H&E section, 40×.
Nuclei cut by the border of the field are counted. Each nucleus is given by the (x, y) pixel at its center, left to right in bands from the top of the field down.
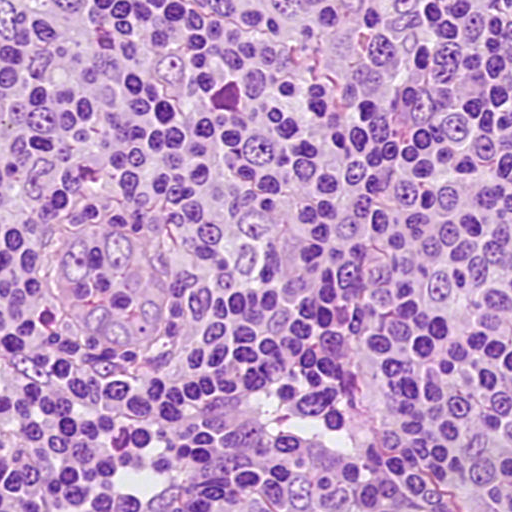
The field holds 353 nuclei.
Nuclei:
(7, 19) (10, 54) (22, 29) (40, 62) (41, 28) (60, 51) (68, 4) (96, 14) (103, 2) (103, 37)
(105, 62) (120, 9) (122, 26) (127, 48) (142, 10) (155, 2) (158, 37) (173, 11) (195, 19) (196, 40)
(197, 59) (213, 29) (213, 49) (221, 6) (232, 58) (233, 35) (246, 48) (251, 17) (267, 54) (272, 25)
(286, 6) (306, 31) (327, 15) (371, 17) (379, 49) (404, 5) (406, 20) (410, 41) (422, 56) (432, 11)
(446, 29) (448, 53) (459, 7) (472, 61) (473, 25) (492, 45) (494, 25) (507, 2) (508, 29) (7, 77)
(17, 109) (38, 95) (42, 120) (64, 95) (67, 119) (83, 108) (89, 74) (112, 118) (132, 83) (139, 105)
(151, 92) (163, 111) (170, 69) (200, 82) (220, 118) (225, 96) (238, 121) (254, 83) (274, 115) (285, 87)
(315, 89) (317, 107) (332, 119) (349, 93) (360, 72) (366, 109) (373, 82) (409, 95) (423, 108) (443, 96)
(445, 73) (455, 126) (472, 107) (486, 121) (494, 66) (497, 94) (504, 121) (10, 168) (19, 149) (36, 176)
(40, 143) (63, 153) (69, 182) (81, 135) (87, 173) (118, 160) (122, 131) (128, 184) (135, 156) (137, 132)
(155, 139) (160, 182) (173, 137) (173, 159) (178, 178) (196, 149) (199, 174) (204, 128) (230, 137) (231, 157)
(245, 170) (258, 150) (268, 183) (282, 157) (287, 128) (303, 168) (304, 149) (326, 182) (338, 139) (355, 172)
(358, 137) (374, 156) (378, 128) (378, 179) (389, 149) (409, 153) (422, 138) (423, 167) (435, 134) (444, 154)
(465, 165) (484, 147) (505, 165) (13, 238) (29, 225) (47, 212) (59, 199) (83, 214) (117, 220) (117, 249)
(136, 220) (141, 198) (156, 226) (173, 194) (176, 218) (187, 192) (189, 243) (192, 210) (203, 251) (209, 233)
(217, 193) (241, 202) (251, 225) (267, 204) (307, 214) (310, 252) (320, 232) (324, 207) (335, 253) (346, 227)
(358, 252) (362, 205) (379, 221) (396, 239) (405, 192) (416, 224) (427, 198) (431, 245) (447, 197) (448, 233)
(463, 249) (470, 224) (489, 196) (492, 251) (500, 213) (501, 232) (507, 202) (4, 258) (4, 288) (15, 303)
(27, 259) (31, 285) (47, 316) (75, 262) (81, 290) (94, 258) (96, 318) (100, 281) (119, 300) (150, 311)
(159, 264) (176, 309) (182, 282) (200, 300) (219, 308) (222, 264) (225, 280) (236, 302) (246, 259) (252, 298)
(253, 316) (268, 299) (270, 263) (293, 285) (307, 306) (323, 317) (327, 275) (327, 292) (341, 314) (346, 274)
(379, 275) (381, 297) (404, 289) (407, 309) (439, 286) (458, 277) (477, 270) (497, 301) (1, 321) (12, 342)
(25, 328) (30, 368) (41, 358) (53, 337) (60, 368) (68, 346) (91, 343) (98, 355) (103, 368) (116, 332)
(127, 355) (160, 359) (171, 328) (195, 357) (213, 331) (217, 354) (243, 334) (245, 354) (252, 379) (267, 345)
(277, 322) (292, 345) (300, 329) (307, 357) (314, 378) (329, 367) (331, 342) (347, 383) (356, 320) (379, 343)
(392, 367) (399, 330) (421, 320) (423, 345) (438, 327) (446, 366) (457, 351) (477, 340) (487, 378) (489, 321)
(494, 349) (508, 361) (4, 403) (22, 408) (32, 392) (33, 431) (47, 405) (56, 444) (63, 406) (67, 425)
(77, 387) (88, 429) (94, 389) (105, 421) (115, 389) (120, 439) (139, 405) (140, 437) (155, 389) (169, 412)
(174, 395) (188, 430) (191, 390) (202, 438) (206, 384) (212, 422) (221, 403) (226, 385) (232, 439) (251, 431)
(285, 391) (286, 443) (316, 400) (333, 419) (390, 439) (405, 407) (407, 387) (411, 427) (419, 447) (432, 392)
(434, 411) (447, 429) (458, 406) (476, 444) (491, 421) (501, 402) (508, 430) (2, 468) (13, 481) (17, 455)
(29, 506) (30, 474) (40, 453) (54, 486) (69, 475) (73, 494) (82, 452) (89, 475) (101, 502) (104, 468)
(124, 458) (126, 503) (161, 465) (166, 497) (177, 509) (184, 450) (199, 505) (200, 454) (213, 493) (216, 482)
(224, 464) (233, 497) (246, 478) (272, 490) (279, 472) (299, 462) (299, 492) (324, 482) (335, 497) (350, 472)
(369, 495) (373, 455) (388, 487) (395, 465) (408, 456) (415, 483) (435, 501) (437, 471) (439, 452) (455, 465)
(482, 471) (495, 494) (506, 466)